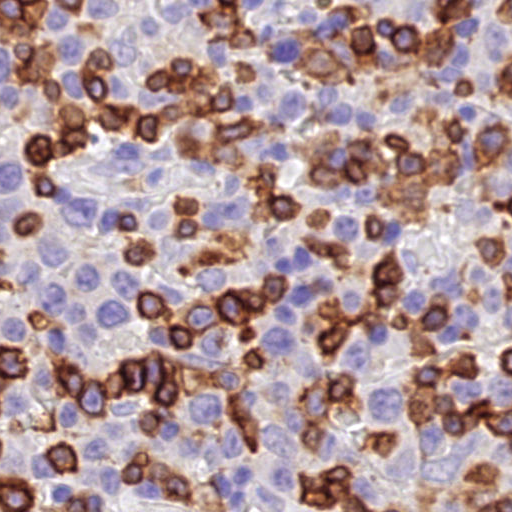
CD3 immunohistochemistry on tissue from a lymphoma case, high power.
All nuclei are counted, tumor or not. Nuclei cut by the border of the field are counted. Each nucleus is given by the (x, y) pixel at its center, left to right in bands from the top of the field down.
50% of the counted nuclei are positive (95 positive).
Positive:
(10, 8) (23, 52) (34, 11) (71, 4) (98, 59) (221, 23) (227, 1) (242, 40) (320, 63) (362, 40)
(384, 27) (405, 39) (437, 45) (457, 8) (505, 11) (34, 66) (52, 90) (71, 114) (95, 89) (110, 118)
(148, 127) (156, 80) (171, 112) (181, 66) (222, 99) (244, 71) (335, 76) (463, 88) (508, 73) (38, 149)
(43, 185) (75, 137) (233, 131) (323, 173) (354, 170) (359, 149) (397, 142) (409, 164) (442, 165) (454, 132)
(490, 144) (27, 223) (128, 222) (136, 255) (185, 206) (187, 228) (283, 207) (374, 227) (486, 247) (38, 319)
(150, 303) (199, 318) (230, 307) (253, 300) (273, 288) (386, 294) (387, 272) (434, 318) (507, 284) (11, 362)
(74, 382) (133, 375) (153, 369) (180, 335) (229, 380) (247, 333) (254, 359) (333, 336) (399, 321) (428, 376)
(465, 366) (507, 361) (91, 399) (113, 386) (148, 421) (166, 392) (313, 436) (317, 402) (341, 387) (382, 442)
(418, 411) (441, 403) (453, 423) (501, 421) (14, 497) (62, 456) (76, 506) (131, 473) (141, 458) (176, 487)
(316, 497) (336, 474) (353, 505) (482, 474) (503, 505)